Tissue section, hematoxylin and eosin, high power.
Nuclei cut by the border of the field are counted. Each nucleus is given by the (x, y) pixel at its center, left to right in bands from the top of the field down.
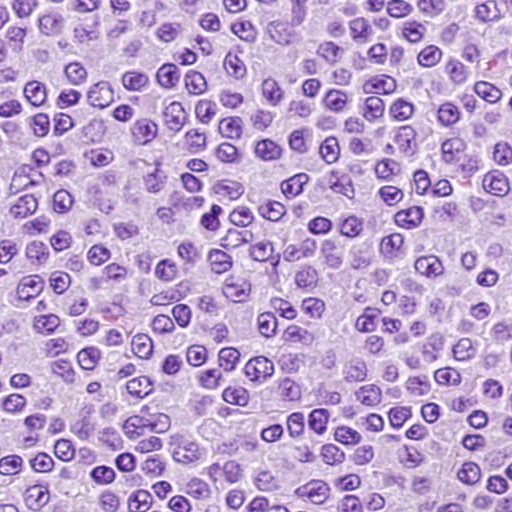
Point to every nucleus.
(1, 51), (2, 15), (14, 37), (23, 7), (49, 23), (85, 31), (86, 4), (118, 4), (132, 48), (146, 17)
(167, 30), (186, 56), (201, 43), (209, 21), (234, 5), (243, 29), (278, 31), (297, 11), (328, 51), (335, 28)
(359, 28), (375, 5), (377, 52), (395, 54), (398, 8), (412, 31), (429, 56), (430, 5), (449, 32), (469, 51)
(486, 10), (7, 73), (8, 126), (9, 107), (34, 93), (40, 124), (62, 123), (68, 97), (74, 72), (99, 94)
(122, 112), (133, 79), (167, 74), (174, 116), (194, 81), (204, 110), (230, 98), (230, 127), (233, 65), (261, 118)
(271, 90), (298, 107), (308, 65), (310, 86), (334, 99), (340, 75), (353, 124), (373, 107), (379, 84), (401, 109)
(447, 114), (455, 70), (467, 101), (487, 92), (24, 177), (40, 157), (63, 166), (93, 129), (99, 155), (143, 130)
(154, 179), (190, 182), (193, 139), (196, 164), (226, 152), (227, 188), (267, 149), (293, 185), (297, 141), (329, 149)
(339, 183), (355, 145), (386, 168), (404, 138), (421, 182), (442, 188), (451, 148), (468, 165), (478, 129), (495, 182)
(501, 152), (7, 251), (23, 205), (35, 225), (36, 252), (60, 239), (63, 201), (92, 226), (97, 254), (125, 230)
(164, 213), (186, 250), (194, 201), (211, 217), (235, 237), (240, 216), (260, 250), (271, 210), (299, 249), (319, 225)
(350, 226), (390, 194), (390, 245), (409, 217), (447, 210), (476, 202), (494, 249), (2, 272), (29, 286), (40, 306)
(58, 281), (74, 263), (77, 306), (113, 271), (142, 261), (165, 269), (167, 296), (181, 314), (206, 303), (218, 260)
(236, 287), (282, 307), (306, 277), (312, 306), (332, 260), (360, 260), (368, 319), (387, 296), (406, 304), (428, 265)
(467, 259), (479, 310), (486, 277), (19, 380), (45, 323), (55, 346), (62, 368), (87, 326), (87, 357), (112, 336)
(127, 370), (141, 346), (162, 324), (171, 364), (196, 354), (209, 378), (218, 332), (227, 357), (258, 369), (267, 324)
(288, 361), (295, 333), (354, 370), (373, 343), (389, 371), (391, 324), (399, 337), (412, 361), (417, 327), (432, 346)
(446, 376), (462, 349), (502, 330), (14, 402), (28, 438), (34, 421), (57, 425), (92, 386), (110, 438), (134, 425)
(139, 386), (148, 444), (158, 422), (201, 403), (228, 446), (235, 394), (272, 433), (288, 388), (294, 423), (318, 419)
(327, 396), (346, 435), (368, 394), (372, 421), (398, 416), (416, 431), (417, 384), (430, 412), (458, 403), (472, 441)
(477, 418), (491, 388), (507, 425), (8, 507), (10, 464), (36, 496), (42, 462), (63, 450), (85, 455), (103, 474)
(108, 501), (125, 461), (139, 501), (152, 465), (160, 488), (179, 503), (185, 451), (197, 488), (214, 471), (231, 470)
(235, 498), (257, 504), (264, 480), (278, 508), (303, 453), (313, 490), (331, 453), (348, 481), (349, 504), (362, 454)
(374, 501), (409, 455), (420, 484), (449, 507), (469, 472), (481, 500), (497, 484), (505, 503), (508, 471)
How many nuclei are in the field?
The field holds 239 nuclei.